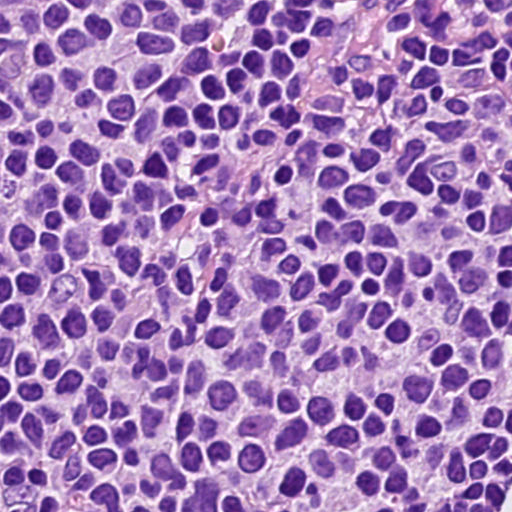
H&E section, 40×.
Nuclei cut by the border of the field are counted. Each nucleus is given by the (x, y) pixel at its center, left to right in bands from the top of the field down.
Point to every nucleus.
(2, 44), (4, 24), (31, 20), (42, 53), (55, 14), (72, 41), (79, 3), (97, 25), (130, 14), (154, 5)
(154, 44), (165, 20), (193, 3), (193, 32), (195, 60), (217, 42), (226, 6), (230, 57), (252, 62), (258, 12)
(263, 38), (277, 18), (282, 36), (297, 18), (300, 46), (301, 1), (322, 27), (326, 4), (359, 63), (370, 3)
(394, 4), (398, 21), (414, 46), (425, 9), (438, 54), (439, 26), (462, 58), (465, 2), (479, 18), (487, 39)
(498, 4), (501, 54), (508, 18), (508, 38), (4, 109), (41, 89), (44, 127), (63, 126), (70, 77), (83, 97)
(104, 77), (109, 127), (121, 106), (145, 124), (147, 76), (170, 88), (175, 116), (203, 116), (211, 87), (228, 115)
(235, 79), (269, 93), (277, 112), (281, 64), (291, 116), (293, 88), (327, 124), (330, 103), (339, 73), (360, 87)
(385, 87), (404, 66), (418, 105), (424, 78), (435, 92), (458, 105), (471, 77), (487, 106), (498, 69), (8, 187)
(16, 161), (17, 138), (45, 156), (69, 171), (83, 151), (108, 178), (123, 165), (155, 167), (169, 149), (184, 191)
(186, 137), (204, 163), (209, 140), (221, 179), (233, 188), (244, 141), (254, 184), (264, 136), (282, 175), (292, 136)
(306, 157), (332, 176), (333, 149), (365, 158), (381, 135), (383, 177), (410, 153), (420, 179), (444, 170), (448, 129)
(467, 152), (482, 179), (489, 134), (499, 153), (507, 178), (508, 164), (21, 237), (42, 200), (49, 241), (52, 220)
(71, 203), (74, 244), (98, 204), (112, 232), (143, 195), (145, 226), (164, 198), (171, 216), (204, 255), (208, 215)
(219, 236), (242, 216), (266, 207), (272, 226), (273, 244), (308, 241), (323, 230), (333, 208), (353, 230), (359, 195)
(382, 236), (389, 207), (405, 212), (425, 229), (438, 210), (447, 194), (450, 231), (471, 197), (476, 220), (491, 251)
(501, 218), (505, 255), (4, 289), (11, 315), (27, 282), (54, 262), (62, 288), (93, 283), (101, 316), (118, 298)
(127, 258), (153, 272), (163, 298), (168, 260), (184, 278), (202, 310), (218, 278), (226, 300), (227, 259), (265, 287)
(273, 318), (289, 264), (302, 285), (327, 273), (330, 301), (342, 288), (353, 261), (356, 313), (370, 286), (376, 262)
(379, 314), (395, 276), (407, 299), (419, 263), (428, 292), (444, 289), (453, 311), (458, 260), (472, 279), (500, 312)
(504, 278), (5, 350), (24, 363), (45, 331), (50, 368), (68, 381), (73, 323), (84, 358), (99, 377), (107, 348)
(137, 369), (142, 352), (146, 328), (156, 369), (174, 339), (175, 364), (188, 329), (194, 378), (218, 336), (235, 360)
(254, 354), (278, 362), (285, 335), (308, 321), (312, 343), (327, 360), (344, 328), (350, 356), (369, 358), (397, 330)
(428, 339), (440, 354), (453, 377), (469, 356), (474, 323), (491, 355), (508, 329), (0, 418), (3, 387), (8, 442)
(12, 409), (29, 391), (32, 428), (47, 414), (61, 444), (80, 414), (91, 393), (94, 435), (99, 407), (117, 410)
(125, 433), (150, 419), (165, 391), (183, 426), (207, 427), (222, 394), (253, 387), (253, 425), (286, 401), (291, 433)
(320, 410), (342, 436), (354, 407), (373, 424), (384, 403), (405, 446), (418, 387), (428, 426), (456, 415), (478, 444)
(479, 388), (492, 417), (508, 421), (13, 475), (19, 494), (31, 508), (37, 476), (47, 504), (72, 467), (83, 482)
(101, 456), (105, 496), (129, 488), (130, 456), (139, 508), (149, 487), (162, 466), (167, 503), (177, 482), (191, 455)
(202, 496), (218, 450), (231, 504), (251, 458), (292, 482), (311, 488), (321, 463), (345, 462), (367, 483), (383, 457)
(385, 509), (396, 480), (410, 496), (416, 507), (433, 455), (444, 508), (456, 467), (460, 506), (472, 490), (476, 507)
(477, 469), (494, 493), (498, 448), (503, 466)
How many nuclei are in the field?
The field holds 304 nuclei.